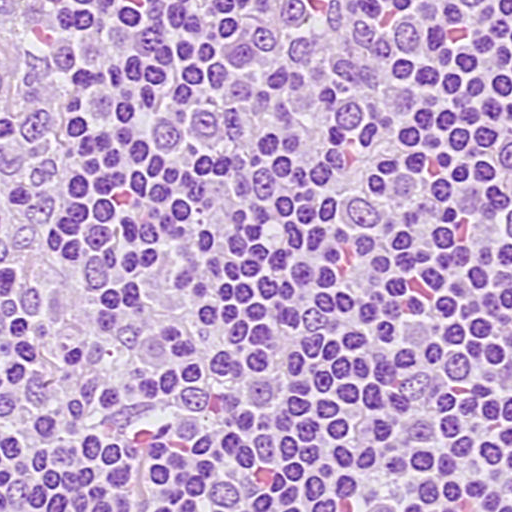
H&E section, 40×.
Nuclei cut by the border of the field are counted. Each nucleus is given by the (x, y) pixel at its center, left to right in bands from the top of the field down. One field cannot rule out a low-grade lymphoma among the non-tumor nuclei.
None of the 363 nuclei belongs to large-cell lymphoma.
Tumor nuclei:
None.
Non-tumor nuclei:
(42, 35), (63, 58), (64, 17), (83, 0), (83, 19), (89, 53), (104, 4), (118, 35), (129, 16), (135, 2)
(153, 26), (163, 55), (176, 14), (183, 49), (192, 23), (205, 51), (222, 5), (226, 26), (239, 55), (241, 2)
(261, 4), (263, 39), (292, 10), (299, 50), (318, 5), (333, 14), (362, 33), (365, 6), (380, 47), (387, 17)
(400, 3), (405, 36), (427, 10), (435, 37), (444, 56), (451, 13), (456, 33), (465, 61), (471, 2), (482, 43)
(486, 12), (499, 28), (502, 55), (505, 6), (5, 127), (31, 94), (34, 68), (34, 124), (73, 104), (76, 126)
(87, 77), (101, 105), (114, 75), (123, 111), (126, 94), (132, 68), (146, 96), (153, 74), (180, 115), (182, 93)
(192, 74), (203, 123), (216, 74), (232, 124), (240, 90), (262, 99), (277, 78), (282, 113), (295, 80), (327, 96)
(344, 122), (353, 73), (372, 111), (385, 122), (401, 68), (405, 99), (423, 117), (426, 75), (429, 99), (445, 119)
(450, 82), (461, 99), (469, 115), (474, 86), (491, 108), (501, 84), (8, 162), (42, 172), (77, 186), (86, 145)
(90, 166), (102, 141), (108, 182), (111, 157), (123, 135), (138, 150), (138, 183), (154, 165), (165, 134), (170, 175)
(186, 179), (191, 149), (202, 165), (228, 164), (239, 184), (255, 160), (262, 183), (267, 143), (281, 166), (289, 142)
(298, 176), (319, 173), (333, 158), (348, 157), (367, 133), (375, 183), (386, 166), (402, 184), (408, 135), (415, 161)
(430, 141), (432, 166), (440, 189), (443, 159), (458, 138), (459, 172), (474, 151), (483, 170), (484, 136), (504, 155)
(2, 250), (19, 196), (23, 236), (40, 208), (54, 239), (67, 225), (70, 249), (77, 211), (96, 236), (102, 210)
(121, 197), (128, 228), (147, 233), (153, 212), (159, 192), (170, 227), (179, 209), (195, 192), (205, 240), (236, 244)
(238, 219), (252, 231), (258, 251), (259, 212), (283, 205), (293, 234), (304, 195), (305, 213), (314, 237), (326, 208)
(330, 254), (339, 235), (347, 253), (362, 212), (363, 244), (389, 225), (401, 240), (409, 218), (442, 237), (456, 223)
(460, 255), (469, 200), (485, 255), (487, 210), (496, 197), (504, 254), (5, 280), (7, 307), (29, 300), (95, 272)
(105, 319), (109, 257), (109, 298), (129, 260), (131, 295), (147, 257), (182, 278), (199, 289), (207, 314), (213, 265)
(225, 291), (228, 312), (231, 270), (243, 292), (250, 267), (255, 311), (267, 287), (277, 259), (286, 289), (287, 315)
(301, 273), (313, 319), (324, 302), (325, 277), (341, 268), (344, 301), (367, 311), (376, 296), (380, 263), (391, 309)
(395, 286), (404, 260), (413, 305), (419, 288), (421, 256), (432, 278), (444, 259), (445, 305), (456, 289), (468, 309)
(477, 277), (490, 304), (502, 279), (503, 318), (506, 298), (4, 346), (14, 372), (18, 326), (25, 351), (73, 355)
(94, 354), (127, 335), (156, 348), (167, 381), (169, 333), (182, 348), (190, 373), (220, 363), (236, 368), (237, 331)
(255, 362), (259, 334), (295, 363), (312, 344), (322, 380), (330, 349), (340, 367), (353, 339), (359, 367), (383, 370)
(384, 330), (403, 358), (432, 352), (454, 333), (456, 366), (473, 348), (480, 327), (488, 376), (493, 353), (507, 369)
(508, 340), (5, 404), (9, 446), (36, 389), (44, 425), (71, 427), (74, 408), (87, 390), (90, 446), (108, 397)
(129, 413), (142, 436), (148, 387), (162, 431), (179, 445), (186, 429), (193, 397), (201, 445), (214, 402), (229, 401)
(230, 442), (244, 420), (260, 392), (263, 421), (263, 447), (288, 447), (291, 412), (299, 387), (306, 429), (326, 408)
(336, 428), (347, 392), (372, 396), (380, 429), (398, 402), (414, 385), (420, 431), (445, 402), (449, 425), (458, 389)
(461, 446), (468, 405), (480, 390), (490, 409), (506, 436), (507, 409), (2, 501), (3, 477), (16, 490), (21, 468)
(37, 496), (39, 460), (51, 478), (56, 502), (63, 455), (71, 481), (79, 502), (86, 475), (97, 492), (101, 506)
(110, 454), (118, 475), (121, 502), (129, 451), (156, 449), (159, 474), (163, 509), (173, 495), (175, 460), (188, 505)
(189, 482), (204, 467), (216, 455), (223, 494), (245, 456), (248, 486), (262, 503), (263, 474), (277, 482), (288, 495)
(292, 509), (293, 471), (309, 453), (313, 487), (324, 506), (325, 470), (341, 455), (344, 486), (345, 505), (365, 457)
(382, 507), (396, 464), (413, 508), (421, 460), (427, 491), (445, 464), (449, 509), (451, 490), (465, 505), (474, 488)
(490, 452), (490, 501), (505, 508)